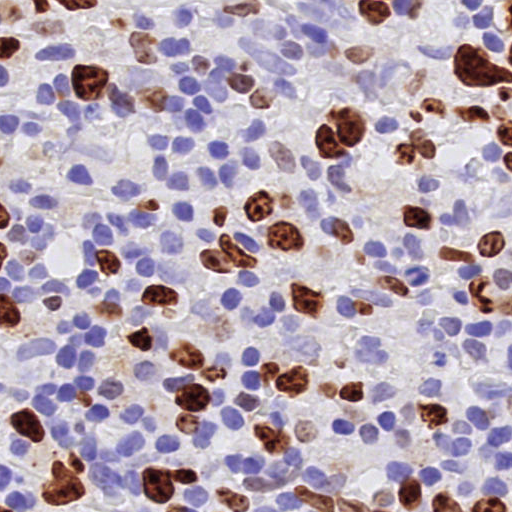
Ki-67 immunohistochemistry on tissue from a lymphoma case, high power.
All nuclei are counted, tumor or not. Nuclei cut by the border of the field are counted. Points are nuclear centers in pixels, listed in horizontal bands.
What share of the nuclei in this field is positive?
35% (84 positive).
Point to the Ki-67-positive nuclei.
(8, 46); (9, 13); (40, 6); (47, 27); (76, 3); (142, 48); (200, 63); (243, 7); (358, 53); (373, 10)
(88, 81); (120, 97); (153, 98); (240, 83); (261, 99); (347, 124); (415, 114); (432, 105); (473, 113); (477, 68)
(498, 111); (503, 92); (281, 156); (327, 142); (404, 152); (422, 142); (505, 132); (508, 160); (2, 253); (3, 217)
(27, 255); (148, 203); (220, 215); (235, 252); (258, 205); (283, 235); (284, 200); (343, 231); (415, 217); (456, 254)
(490, 243); (8, 311); (53, 302); (107, 261); (108, 311); (159, 295); (216, 260); (306, 299); (362, 306); (391, 284)
(479, 294); (502, 278); (505, 307); (139, 339); (186, 355); (213, 373); (268, 370); (292, 380); (26, 423); (83, 398)
(111, 388); (186, 422); (192, 396); (245, 400); (270, 437); (307, 431); (327, 389); (350, 391); (401, 437); (432, 413)
(62, 485); (75, 462); (158, 484); (176, 507); (183, 475); (232, 499); (257, 483); (314, 498); (335, 482); (350, 505)
(383, 497); (410, 493); (444, 503); (488, 505)